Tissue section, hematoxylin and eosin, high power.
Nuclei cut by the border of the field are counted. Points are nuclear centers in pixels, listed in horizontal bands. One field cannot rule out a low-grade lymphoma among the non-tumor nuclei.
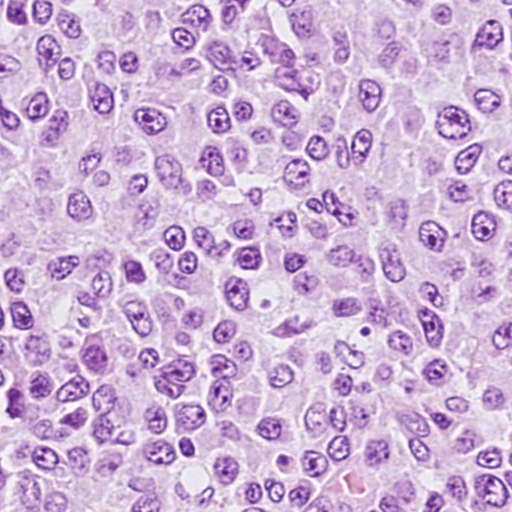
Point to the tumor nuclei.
(47, 51); (68, 22); (106, 62); (129, 62); (183, 37); (220, 56); (249, 61); (489, 34); (8, 65); (8, 117)
(38, 105); (54, 126); (66, 67); (101, 98); (149, 120); (218, 83); (218, 120); (242, 111); (284, 113); (297, 79)
(335, 82); (370, 93); (453, 122); (486, 100); (89, 163); (168, 171); (212, 161); (297, 173); (342, 152); (361, 146)
(467, 158); (79, 206); (146, 213); (174, 237); (202, 237); (219, 249); (243, 228); (286, 224); (339, 208); (342, 255)
(397, 213); (432, 235); (459, 192); (482, 225); (502, 194); (14, 279); (62, 266); (97, 259); (102, 284); (137, 317)
(167, 267); (187, 262); (192, 317); (236, 291); (248, 258); (304, 282); (346, 306); (377, 312); (391, 261); (36, 350)
(149, 357); (179, 369); (221, 366); (223, 331); (242, 351); (280, 375); (342, 383); (400, 341); (431, 326); (436, 372)
(39, 388); (73, 389); (76, 418); (101, 428); (103, 398); (155, 418); (167, 386); (189, 415); (220, 395); (268, 428)
(315, 418); (338, 418); (358, 416); (414, 422); (464, 441); (492, 398); (28, 492); (44, 457); (54, 502); (78, 460)
(108, 463); (160, 452); (224, 469); (298, 494); (313, 463); (338, 448); (375, 452); (405, 491); (418, 449); (489, 458)
(490, 489)
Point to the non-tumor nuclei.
(224, 1); (242, 2); (277, 52); (286, 2); (302, 22); (311, 58); (341, 47); (386, 29); (389, 53); (441, 50)
(506, 2); (167, 71); (188, 64); (325, 123); (412, 120); (41, 177); (122, 156); (138, 183); (205, 189); (237, 153)
(261, 135); (290, 139); (317, 148); (433, 165); (9, 244); (255, 195); (315, 205); (315, 227); (373, 193); (21, 315)
(87, 300); (133, 271); (161, 309); (179, 302); (293, 261); (365, 267); (397, 309); (430, 293); (453, 268); (481, 264)
(483, 292); (65, 341); (84, 320); (95, 358); (133, 369); (183, 337); (291, 327); (295, 357); (323, 360); (348, 355)
(364, 330); (384, 373); (502, 336); (14, 402); (42, 428); (61, 432); (125, 437); (185, 446); (228, 429); (362, 386)
(407, 385); (441, 420); (456, 404); (22, 450); (141, 483); (146, 503); (180, 491); (204, 496); (253, 493); (276, 491)
(283, 463); (354, 482); (388, 504); (434, 503); (457, 487); (477, 504); (508, 477); (510, 458)
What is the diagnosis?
Diffuse large B-cell lymphoma (DLBCL).
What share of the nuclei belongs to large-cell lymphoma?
101 of 179 nuclei (56%) belong to lymphoma cells.
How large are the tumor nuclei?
The typical tumor nucleus covers about 1.9 times the area of a non-tumor nucleus.